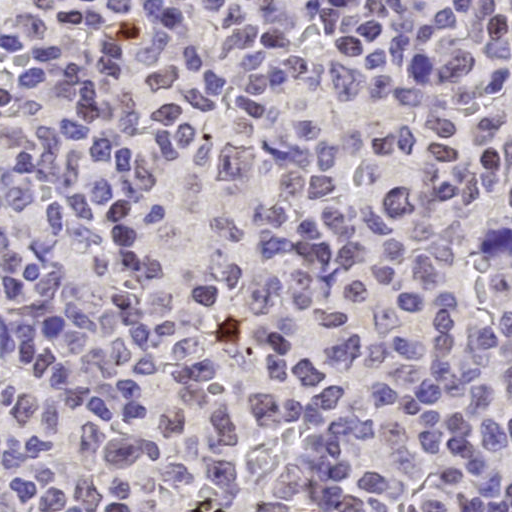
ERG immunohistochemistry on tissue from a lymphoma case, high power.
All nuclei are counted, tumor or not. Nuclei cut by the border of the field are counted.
About 45% of the roughly 270 nuclei counted are positive.